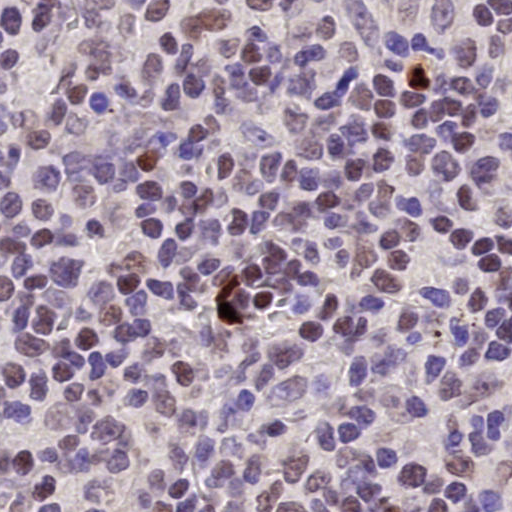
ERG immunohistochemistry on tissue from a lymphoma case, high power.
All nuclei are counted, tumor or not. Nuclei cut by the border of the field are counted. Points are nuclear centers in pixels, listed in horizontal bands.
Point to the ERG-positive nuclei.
(8, 58); (11, 20); (41, 16); (90, 17); (95, 48); (127, 24); (156, 9); (168, 43); (183, 58); (190, 28)
(214, 17); (228, 46); (250, 53); (255, 33); (259, 4); (327, 27); (347, 51); (362, 21); (407, 11); (441, 14)
(465, 52); (482, 14); (494, 46); (500, 5); (504, 25); (2, 127); (15, 119); (58, 111); (65, 80); (75, 123)
(77, 92); (92, 71); (125, 91); (146, 98); (152, 66); (171, 97); (192, 85); (211, 122); (217, 85); (259, 74)
(293, 119); (303, 83); (360, 97); (382, 84); (384, 108); (392, 64); (411, 98); (418, 77); (420, 117); (436, 110)
(453, 106); (462, 84); (469, 115); (3, 180); (13, 156); (38, 139); (104, 172); (129, 171); (147, 160); (149, 189)
(187, 188); (197, 133); (224, 165); (245, 182); (255, 134); (270, 166); (289, 169); (312, 151); (353, 128); (353, 168)
(380, 130); (382, 159); (383, 190); (413, 165); (420, 143); (444, 165); (462, 141); (11, 204); (11, 245); (41, 209)
(41, 238); (83, 195); (95, 227); (145, 209); (152, 227); (184, 228); (187, 209); (204, 199); (237, 221); (269, 199)
(274, 250); (280, 218); (298, 214); (310, 252); (326, 199); (364, 192); (378, 208); (389, 239); (406, 227); (440, 223)
(460, 237); (466, 198); (481, 245); (502, 217); (503, 244); (5, 287); (27, 298); (36, 282); (43, 319); (65, 271)
(101, 291); (110, 314); (114, 269); (128, 282); (134, 259); (184, 296); (189, 277); (222, 275); (228, 288); (228, 313)
(242, 298); (251, 273); (262, 299); (269, 265); (282, 286); (292, 267); (307, 278); (328, 306); (341, 257); (362, 256)
(385, 280); (398, 259); (460, 284); (476, 301); (489, 262); (504, 277); (12, 374); (29, 343); (59, 348); (60, 371)
(85, 337); (125, 333); (135, 372); (152, 349); (155, 381); (181, 371); (264, 376); (285, 353); (311, 330); (343, 326)
(358, 369); (360, 327); (407, 320); (458, 330); (469, 357); (505, 330); (38, 385); (58, 415); (69, 443); (73, 391)
(84, 418); (94, 396); (106, 430); (165, 403); (186, 421); (231, 446); (258, 436); (276, 428); (290, 388); (324, 433)
(346, 431); (449, 386); (451, 422); (482, 387); (3, 461); (22, 462); (44, 488); (51, 507); (97, 491); (117, 460)
(143, 500); (156, 481); (162, 506); (178, 458); (178, 488); (187, 504); (213, 481); (222, 468); (252, 469); (262, 502)
(274, 491); (290, 507); (295, 468); (316, 480); (317, 505); (330, 495); (343, 456); (351, 503); (368, 465); (369, 490)
(412, 474); (434, 486); (437, 505); (455, 491); (458, 463)
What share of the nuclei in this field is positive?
74% (205 positive).